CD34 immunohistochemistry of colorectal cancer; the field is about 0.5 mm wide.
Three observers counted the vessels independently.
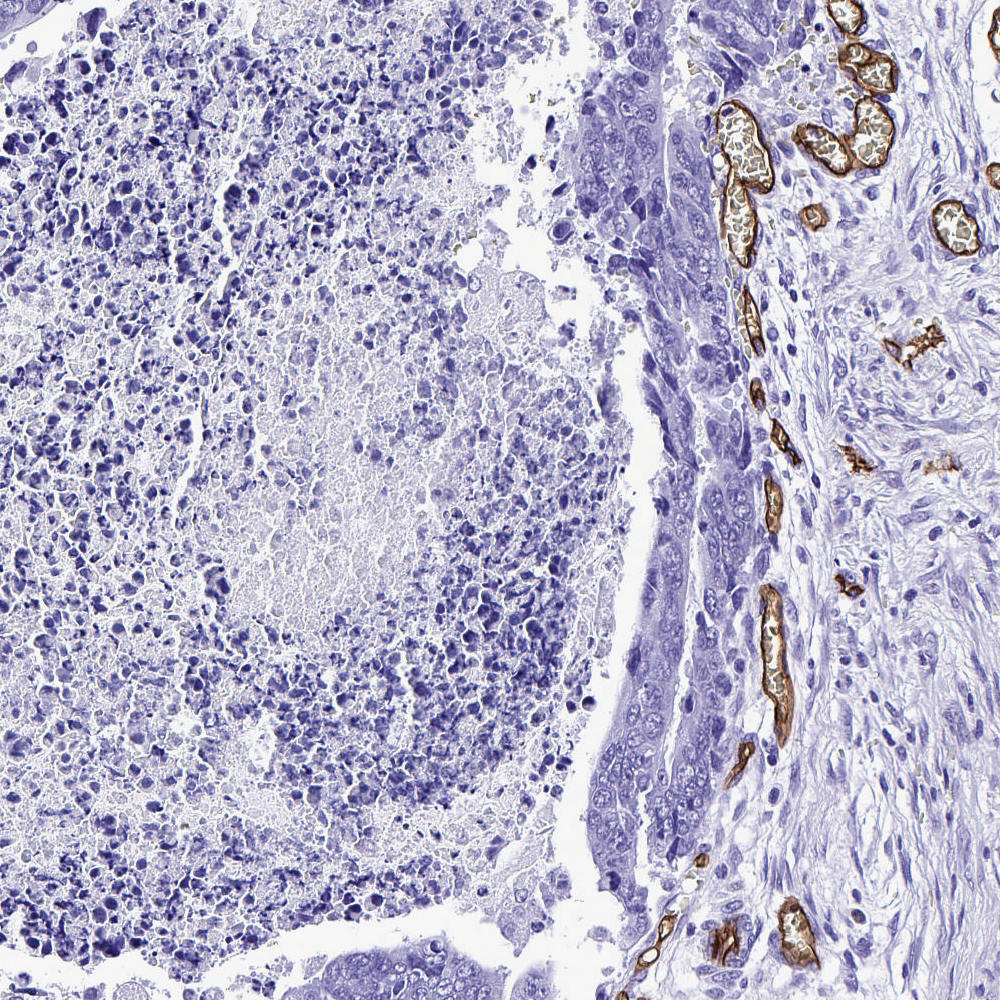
Vessel count, median: 22
Range across observers: 21 to 26
Microvessel density: about 90 per mm²